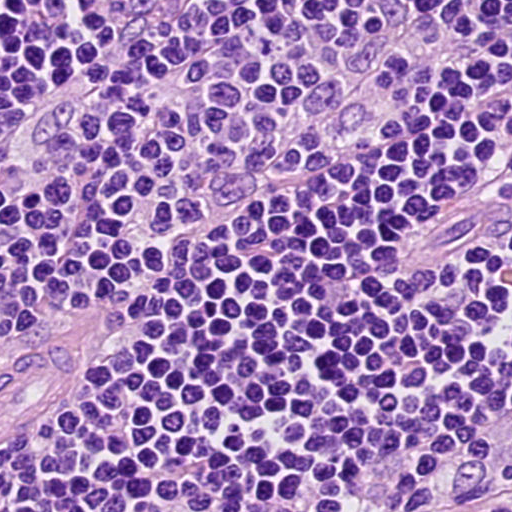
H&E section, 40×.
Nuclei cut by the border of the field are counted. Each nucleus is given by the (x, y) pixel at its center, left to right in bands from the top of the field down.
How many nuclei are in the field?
The field holds 429 nuclei.
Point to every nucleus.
(6, 24); (9, 62); (11, 43); (15, 5); (30, 33); (32, 1); (34, 55); (42, 30); (54, 5); (60, 57)
(62, 30); (76, 36); (85, 3); (85, 52); (92, 20); (104, 36); (116, 6); (132, 29); (140, 48); (143, 5)
(163, 28); (173, 52); (183, 21); (190, 44); (200, 17); (216, 6); (220, 25); (232, 43); (237, 1); (241, 15)
(266, 4); (274, 23); (288, 5); (292, 31); (295, 51); (311, 9); (325, 30); (329, 4); (329, 54); (347, 37)
(348, 17); (354, 2); (365, 57); (372, 24); (394, 12); (423, 22); (426, 4); (451, 9); (463, 24); (484, 38)
(489, 21); (490, 6); (499, 48); (508, 9); (4, 82); (4, 101); (12, 117); (21, 74); (23, 92); (40, 84)
(45, 127); (61, 74); (63, 111); (89, 126); (96, 71); (114, 90); (119, 122); (121, 75); (134, 67); (138, 105)
(155, 67); (169, 117); (193, 123); (197, 69); (213, 123); (215, 113); (222, 68); (223, 93); (250, 71); (264, 124)
(265, 92); (280, 72); (290, 94); (307, 74); (319, 97); (352, 116); (384, 79); (395, 64); (399, 93); (410, 112)
(418, 124); (421, 76); (421, 93); (437, 101); (449, 77); (454, 111); (460, 89); (477, 69); (485, 120); (486, 80)
(498, 109); (504, 72); (509, 126); (1, 154); (39, 165); (57, 191); (61, 141); (79, 167); (89, 191); (91, 151)
(97, 173); (108, 188); (111, 156); (119, 177); (123, 141); (133, 162); (144, 185); (151, 148); (164, 165); (167, 191)
(173, 140); (183, 163); (195, 182); (210, 166); (219, 180); (221, 152); (235, 189); (236, 128); (253, 161); (263, 144)
(292, 155); (310, 139); (315, 182); (316, 161); (326, 190); (341, 171); (360, 181); (368, 157); (389, 171); (391, 129)
(397, 151); (407, 185); (420, 166); (421, 144); (436, 179); (438, 157); (441, 191); (443, 131); (450, 172); (460, 154)
(466, 175); (469, 131); (484, 149); (506, 190); (1, 198); (8, 214); (18, 246); (31, 200); (35, 218); (47, 244)
(52, 217); (81, 249); (83, 229); (94, 210); (102, 241); (107, 226); (121, 248); (123, 204); (151, 253); (160, 225)
(162, 211); (180, 248); (187, 209); (199, 251); (217, 233); (219, 250); (239, 244); (241, 225); (256, 209); (256, 237)
(277, 224); (277, 245); (280, 203); (296, 244); (303, 198); (304, 227); (319, 247); (325, 216); (334, 253); (337, 234)
(345, 214); (351, 246); (362, 196); (365, 213); (366, 236); (383, 192); (383, 252); (385, 214); (387, 232); (398, 222)
(414, 203); (427, 212); (459, 229); (477, 254); (498, 228); (510, 244); (1, 280); (11, 307); (19, 274); (21, 259)
(28, 295); (43, 269); (57, 285); (71, 266); (78, 299); (99, 259); (104, 287); (118, 296); (119, 271); (134, 263)
(137, 306); (153, 263); (154, 305); (161, 284); (172, 307); (176, 270); (184, 287); (195, 317); (199, 269); (209, 307)
(216, 287); (227, 262); (231, 308); (242, 282); (256, 311); (259, 288); (261, 262); (280, 316); (283, 276); (283, 292)
(292, 260); (298, 286); (301, 306); (309, 272); (317, 291); (324, 313); (333, 270); (347, 306); (357, 264); (370, 285)
(386, 267); (387, 302); (403, 288); (417, 319); (422, 279); (434, 307); (445, 316); (447, 275); (473, 279); (476, 309)
(493, 263); (496, 292); (498, 305); (506, 275); (4, 326); (4, 379); (24, 320); (29, 361); (34, 334); (60, 358)
(97, 374); (114, 320); (122, 360); (134, 381); (142, 349); (152, 328); (158, 366); (170, 347); (174, 379); (178, 335)
(200, 338); (203, 360); (210, 376); (219, 327); (229, 355); (240, 344); (245, 367); (246, 323); (263, 345); (264, 331)
(267, 376); (274, 357); (293, 362); (294, 341); (315, 328); (326, 358); (332, 373); (341, 342); (347, 326); (350, 360)
(362, 345); (365, 379); (373, 361); (375, 323); (385, 378); (388, 345); (395, 358); (400, 323); (408, 346); (415, 376)
(432, 353); (433, 330); (441, 365); (452, 334); (454, 352); (468, 367); (477, 350); (483, 369); (487, 323); (496, 356)
(503, 383); (506, 368); (17, 442); (44, 430); (62, 444); (67, 421); (81, 430); (84, 391); (90, 410); (94, 442)
(109, 399); (116, 443); (141, 416); (141, 434); (150, 388); (162, 443); (163, 400); (172, 421); (185, 445); (192, 392)
(192, 421); (211, 416); (222, 392); (232, 427); (233, 442); (237, 403); (251, 411); (254, 392); (257, 434); (276, 395)
(293, 432); (301, 407); (302, 385); (314, 442); (318, 423); (330, 407); (339, 423); (348, 392); (352, 437); (358, 417)
(372, 394); (374, 434); (384, 418); (388, 401); (389, 443); (404, 420); (410, 403); (410, 440); (424, 427); (429, 412)
(443, 443); (450, 390); (454, 420); (464, 400); (465, 432); (477, 416); (481, 385); (496, 400); (3, 455); (3, 483)
(25, 466); (25, 509); (28, 493); (45, 504); (49, 464); (55, 487); (63, 503); (67, 461); (75, 508); (78, 484)
(84, 461); (95, 497); (105, 471); (114, 504); (117, 484); (126, 466); (139, 486); (140, 505); (146, 457); (168, 489)
(172, 462); (188, 487); (199, 502); (200, 450); (214, 480); (218, 460); (230, 472); (231, 506); (232, 491); (249, 480)
(254, 453); (263, 489); (267, 467); (288, 459); (288, 485); (304, 461); (322, 470); (327, 506); (329, 488); (348, 470)
(363, 455); (394, 500); (405, 483); (417, 499); (425, 464); (467, 479); (478, 449); (500, 509); (507, 471)